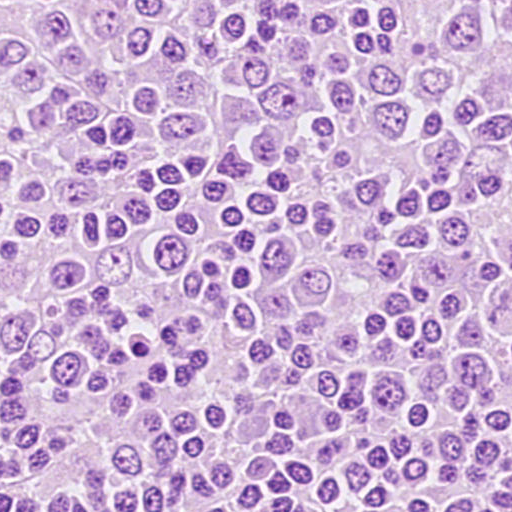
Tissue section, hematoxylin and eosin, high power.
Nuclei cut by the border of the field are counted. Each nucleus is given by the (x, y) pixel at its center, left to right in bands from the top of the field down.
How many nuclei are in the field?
The field holds 203 nuclei.
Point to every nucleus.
(13, 53); (57, 23); (70, 59); (106, 23); (137, 40); (148, 5); (172, 48); (206, 14); (207, 47); (235, 25)
(253, 45); (266, 30); (268, 10); (290, 11); (298, 48); (322, 23); (337, 63); (361, 18); (362, 43); (383, 41)
(386, 20); (417, 48); (461, 30); (29, 77); (40, 115); (58, 96); (81, 112); (96, 81); (144, 100); (179, 126)
(184, 88); (254, 72); (278, 101); (308, 75); (322, 126); (341, 97); (383, 80); (391, 118); (432, 123); (433, 80)
(464, 111); (495, 127); (4, 169); (15, 133); (31, 190); (84, 165); (96, 134); (103, 165); (120, 130); (120, 159)
(145, 179); (169, 175); (194, 165); (213, 189); (230, 166); (263, 146); (277, 181); (290, 154); (341, 158); (367, 190)
(440, 175); (442, 151); (483, 160); (489, 185); (9, 249); (27, 226); (58, 223); (75, 194); (90, 224); (114, 226)
(137, 211); (167, 198); (169, 252); (186, 222); (222, 250); (232, 214); (244, 239); (260, 203); (274, 223); (296, 213)
(319, 209); (323, 225); (355, 250); (372, 234); (385, 217); (407, 205); (413, 237); (438, 200); (454, 230); (467, 195)
(51, 311); (66, 275); (78, 307); (101, 293); (113, 264); (113, 316); (143, 310); (192, 284); (210, 268); (211, 291)
(240, 276); (243, 314); (275, 256); (277, 303); (316, 280); (390, 264); (396, 303); (418, 293); (434, 270); (449, 306)
(489, 270); (13, 334); (26, 361); (41, 345); (55, 329); (66, 367); (94, 340); (116, 357); (140, 348); (157, 372)
(169, 334); (184, 375); (192, 324); (198, 358); (259, 350); (284, 337); (291, 374); (302, 356); (308, 323); (327, 382)
(348, 342); (374, 324); (383, 350); (405, 327); (418, 348); (431, 330); (431, 377); (469, 333); (471, 367); (5, 434)
(10, 387); (10, 410); (25, 436); (57, 444); (60, 395); (97, 384); (120, 403); (146, 390); (152, 421); (183, 422)
(192, 446); (214, 415); (244, 401); (278, 443); (283, 420); (334, 421); (352, 391); (361, 415); (389, 392); (399, 446)
(417, 414); (449, 445); (458, 398); (470, 428); (485, 395); (498, 419); (4, 502); (8, 469); (24, 505); (38, 459)
(59, 503); (77, 506); (95, 478); (97, 499); (125, 501); (127, 459); (152, 499); (164, 448); (171, 497); (176, 482)
(201, 485); (217, 509); (221, 474); (249, 496); (259, 468); (278, 483); (281, 504); (299, 471); (327, 490); (330, 451)
(356, 476); (375, 496); (378, 457); (390, 475); (415, 468); (418, 505); (447, 473); (461, 506); (475, 473); (486, 452)
(503, 499); (507, 464); (507, 482)